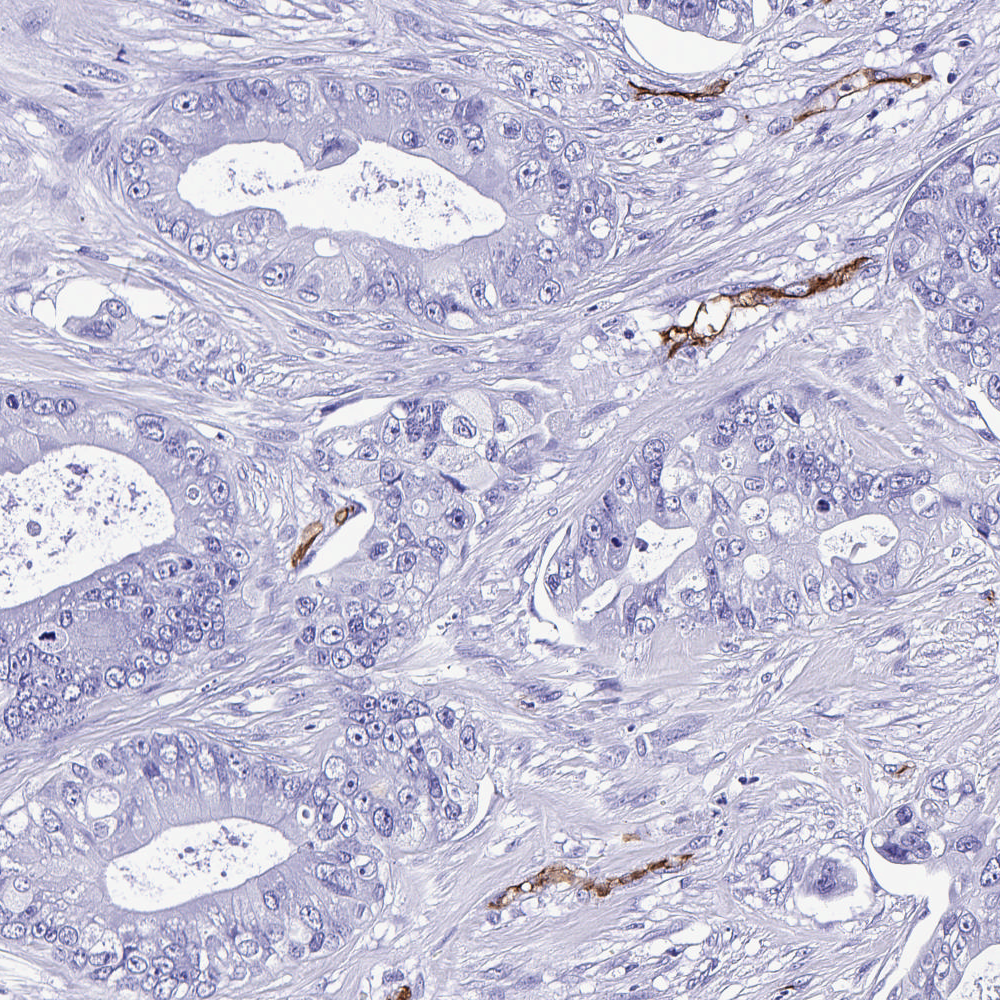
Colorectal carcinoma, CD34 immunostain, 20×.
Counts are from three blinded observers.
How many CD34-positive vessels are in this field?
About 7 (median of the three counts; range 6 to 10).
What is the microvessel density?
About 30 per mm².